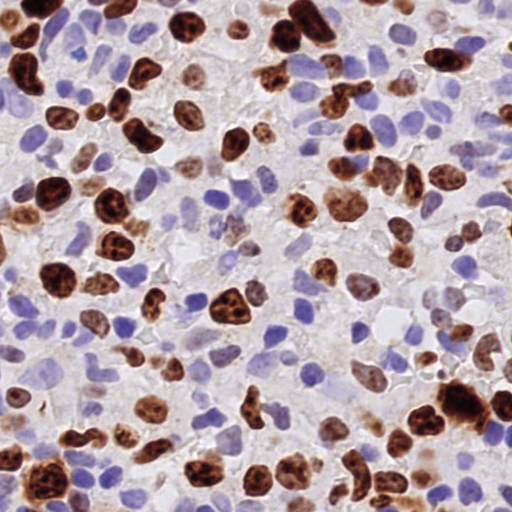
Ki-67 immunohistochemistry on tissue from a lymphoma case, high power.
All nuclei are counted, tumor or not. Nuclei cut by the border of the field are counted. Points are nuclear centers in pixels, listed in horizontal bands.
48% of the counted nuclei are positive (108 positive).
Positive:
(9, 18) (26, 36) (39, 7) (97, 2) (119, 8) (168, 2) (185, 25) (237, 29) (269, 8) (284, 36)
(310, 20) (373, 1) (404, 5) (437, 20) (446, 59) (25, 73) (60, 117) (94, 111) (119, 104) (143, 72)
(188, 115) (193, 76) (272, 75) (333, 106) (352, 88) (400, 86) (54, 146) (83, 157) (92, 185) (141, 135)
(189, 166) (214, 165) (234, 143) (263, 132) (343, 168) (358, 138) (369, 179) (386, 172) (413, 185) (447, 176)
(507, 185) (1, 250) (4, 209) (23, 192) (26, 215) (52, 193) (110, 206) (115, 246) (136, 226) (235, 223)
(249, 247) (301, 209) (345, 204) (399, 228) (453, 243) (471, 231) (57, 279) (100, 283) (152, 303) (229, 307)
(254, 292) (324, 270) (361, 286) (400, 257) (429, 297) (440, 317) (452, 297) (11, 353) (94, 321) (130, 354)
(156, 360) (173, 370) (200, 338) (223, 354) (368, 376) (427, 357) (461, 332) (485, 350) (508, 370) (12, 422)
(17, 397) (83, 437) (94, 390) (125, 435) (151, 409) (251, 408) (332, 430) (373, 423) (398, 442) (425, 420)
(462, 403) (502, 405) (7, 483) (10, 458) (46, 482) (78, 500) (153, 449) (204, 470) (256, 480) (293, 471)
(300, 504) (317, 465) (337, 492) (357, 473) (379, 501) (389, 482) (408, 500) (420, 478)